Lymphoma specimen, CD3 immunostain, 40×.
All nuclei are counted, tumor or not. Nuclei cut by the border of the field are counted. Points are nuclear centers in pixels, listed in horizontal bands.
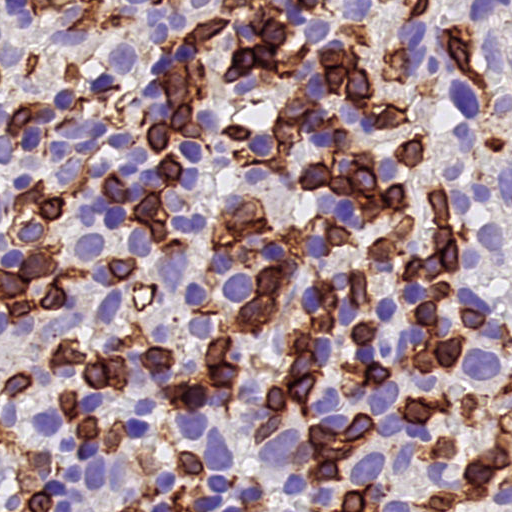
38% of the counted nuclei are positive (87 positive).
Positive:
(31, 62); (38, 4); (204, 29); (233, 3); (245, 56); (265, 53); (273, 32); (309, 2); (331, 58); (419, 6)
(459, 53); (21, 117); (106, 93); (176, 84); (180, 115); (231, 73); (335, 77); (357, 85); (390, 116); (114, 188)
(157, 136); (170, 169); (191, 129); (236, 131); (288, 128); (315, 176); (339, 138); (341, 186); (362, 160); (365, 178)
(410, 152); (29, 195); (51, 209); (149, 216); (242, 216); (336, 235); (369, 204); (381, 249); (392, 196); (404, 225)
(438, 203); (441, 236); (448, 255); (11, 284); (20, 307); (37, 266); (53, 298); (123, 267); (256, 310); (268, 280)
(328, 300); (357, 286); (412, 268); (426, 313); (432, 266); (437, 289); (471, 317); (96, 375); (157, 356); (216, 351)
(224, 374); (301, 341); (301, 363); (322, 323); (362, 333); (376, 372); (423, 360); (446, 350); (16, 384); (67, 400)
(88, 427); (195, 397); (219, 397); (267, 427); (275, 399); (301, 387); (321, 435); (357, 427); (417, 411); (40, 501)
(190, 462); (329, 470); (334, 452); (353, 502); (375, 492); (439, 503); (478, 474)